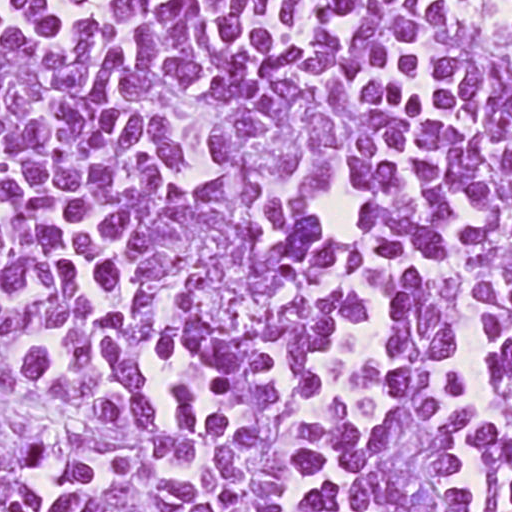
H&E section, 40×.
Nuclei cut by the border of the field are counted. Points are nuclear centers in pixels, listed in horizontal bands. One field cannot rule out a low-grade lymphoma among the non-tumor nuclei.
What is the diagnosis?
Diffuse large B-cell lymphoma.
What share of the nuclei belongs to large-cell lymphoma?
161 of 176 nuclei (91%) belong to lymphoma cells.
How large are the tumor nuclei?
The typical tumor nucleus covers about 1.7 times the area of a non-tumor nucleus.
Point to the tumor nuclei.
(12, 38); (18, 3); (37, 7); (47, 25); (78, 1); (84, 27); (108, 32); (113, 58); (122, 10); (143, 6)
(144, 47); (178, 33); (184, 17); (213, 5); (229, 27); (238, 5); (259, 6); (260, 40); (278, 61); (288, 11)
(318, 62); (321, 14); (324, 38); (342, 6); (363, 33); (374, 9); (377, 56); (388, 1); (404, 29); (407, 63)
(411, 6); (435, 13); (65, 71); (71, 118); (98, 90); (108, 119); (134, 86); (182, 70); (223, 88); (246, 122)
(264, 104); (286, 90); (337, 96); (349, 68); (371, 91); (378, 119); (393, 92); (413, 106); (443, 99); (444, 67)
(470, 83); (495, 127); (499, 93); (9, 190); (34, 173); (35, 133); (58, 155); (67, 178); (95, 139); (100, 176)
(131, 131); (150, 179); (157, 128); (170, 155); (209, 191); (219, 148); (318, 178); (360, 173); (366, 145); (387, 176)
(394, 138); (424, 170); (428, 135); (453, 135); (474, 148); (476, 191); (505, 160); (39, 203); (48, 237); (74, 210)
(81, 243); (114, 223); (137, 242); (248, 232); (249, 193); (274, 212); (301, 237); (325, 255); (368, 215); (388, 248)
(419, 237); (432, 194); (441, 214); (472, 234); (14, 275); (30, 318); (44, 274); (57, 314); (65, 269); (82, 308)
(106, 275); (141, 300); (149, 270); (184, 301); (329, 301); (353, 261); (353, 308); (399, 305); (411, 277); (431, 316)
(487, 295); (509, 296); (6, 326); (35, 364); (77, 347); (111, 320); (129, 382); (165, 346); (192, 342); (224, 357)
(261, 363); (273, 332); (302, 364); (324, 326); (398, 339); (398, 381); (442, 344); (491, 326); (499, 361); (162, 445)
(181, 393); (185, 417); (215, 424); (245, 437); (310, 431); (346, 437); (377, 439); (427, 408); (453, 384); (456, 421)
(482, 435); (5, 489); (14, 506); (29, 497); (65, 502); (94, 504); (166, 505); (184, 451); (201, 507); (224, 461)
(267, 506); (307, 461); (311, 501); (330, 495); (352, 460); (358, 496); (393, 494); (421, 500); (446, 465); (457, 499)
(505, 450)
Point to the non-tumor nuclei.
(29, 50); (3, 167); (142, 157); (173, 192); (297, 205); (285, 269); (113, 410); (219, 384); (34, 454); (82, 473)
(120, 465); (180, 490); (227, 497); (266, 488); (373, 486)